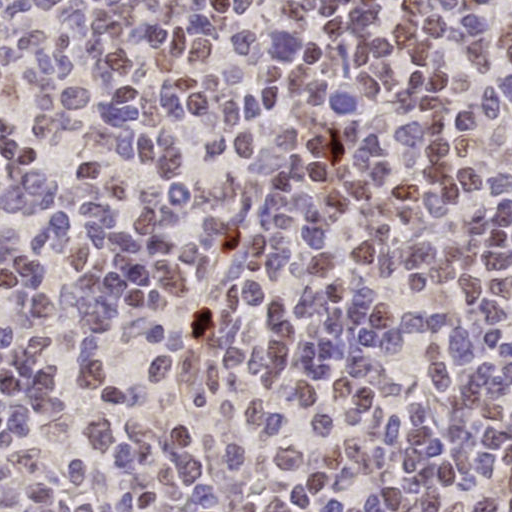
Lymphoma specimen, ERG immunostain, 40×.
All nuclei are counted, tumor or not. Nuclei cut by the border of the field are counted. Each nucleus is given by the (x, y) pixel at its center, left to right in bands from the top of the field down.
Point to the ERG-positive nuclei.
(5, 55); (32, 38); (62, 41); (94, 45); (98, 25); (114, 28); (119, 61); (125, 12); (152, 4); (156, 35)
(171, 50); (199, 50); (200, 25); (219, 21); (221, 5); (240, 5); (242, 40); (255, 54); (291, 11); (305, 3)
(311, 53); (327, 7); (335, 27); (344, 1); (361, 52); (364, 15); (380, 46); (405, 32); (417, 6); (419, 52)
(434, 25); (435, 59); (455, 33); (468, 4); (478, 54); (481, 1); (505, 38); (509, 53); (4, 127); (28, 76)
(42, 125); (44, 102); (46, 83); (66, 121); (74, 97); (103, 75); (123, 94); (149, 107); (185, 83); (197, 103)
(209, 81); (230, 112); (232, 74); (269, 95); (272, 74); (297, 78); (316, 91); (368, 84); (383, 73); (404, 101)
(416, 79); (429, 102); (434, 122); (436, 81); (460, 82); (465, 120); (490, 102); (7, 146); (13, 171); (26, 155)
(34, 182); (88, 170); (100, 135); (116, 187); (145, 148); (164, 137); (168, 162); (215, 146); (244, 143); (265, 162)
(281, 181); (288, 139); (296, 167); (317, 145); (317, 171); (334, 147); (351, 130); (357, 188); (361, 159); (380, 172)
(405, 191); (411, 156); (435, 172); (436, 149); (462, 143); (468, 178); (7, 242); (59, 241); (77, 192); (99, 212)
(124, 240); (145, 221); (151, 193); (157, 244); (168, 217); (188, 253); (207, 242); (214, 226); (230, 241); (241, 212)
(258, 244); (270, 207); (278, 239); (282, 219); (312, 215); (337, 200); (364, 252); (382, 233); (387, 208); (405, 216)
(419, 254); (450, 195); (452, 254); (470, 253); (478, 220); (495, 237); (503, 212); (7, 278); (24, 265); (41, 305)
(78, 256); (82, 306); (86, 281); (120, 261); (134, 297); (138, 274); (153, 298); (171, 277); (201, 266); (232, 298)
(252, 293); (254, 264); (275, 310); (276, 261); (310, 302); (321, 264); (335, 289); (381, 315); (388, 259); (416, 281)
(441, 273); (469, 286); (491, 310); (496, 259); (499, 287); (8, 381); (24, 363); (36, 344); (46, 376); (91, 375)
(97, 323); (135, 328); (159, 368); (174, 340); (185, 370); (201, 321); (212, 377); (224, 320); (233, 357); (257, 359)
(266, 380); (276, 357); (284, 331); (334, 322); (370, 371); (414, 321); (432, 350); (439, 375); (480, 374); (5, 437)
(44, 401); (99, 433); (112, 394); (136, 394); (137, 428); (181, 435); (199, 399); (227, 408); (254, 411); (305, 393)
(321, 424); (340, 387); (352, 417); (362, 398); (373, 425); (391, 389); (416, 413); (419, 435); (437, 412); (455, 402)
(456, 426); (469, 396); (490, 411); (493, 437); (496, 387); (4, 471); (8, 497); (26, 458); (39, 492); (83, 507)
(96, 480); (142, 450); (145, 498); (189, 472); (234, 455); (257, 486); (288, 457); (298, 496); (315, 481); (333, 456)
(343, 479); (352, 448); (365, 464); (391, 497); (411, 458); (426, 474); (430, 500); (445, 473); (455, 507); (459, 460)
(486, 504); (507, 455)
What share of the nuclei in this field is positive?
76% (232 positive).